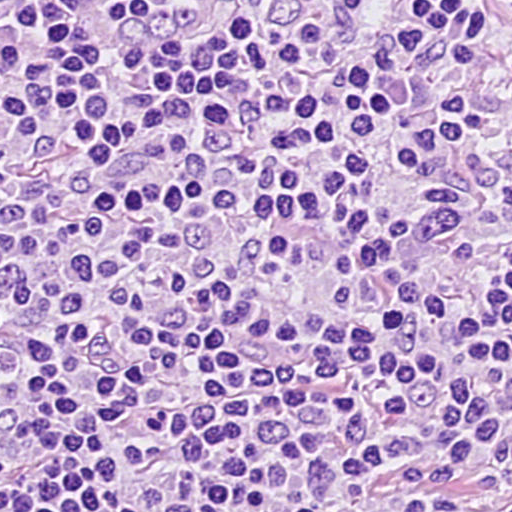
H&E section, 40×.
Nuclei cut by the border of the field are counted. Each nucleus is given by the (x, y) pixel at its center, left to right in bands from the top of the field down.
The field holds 289 nuclei.
Nuclei:
(9, 54), (27, 15), (49, 9), (56, 52), (57, 32), (70, 2), (72, 63), (78, 34), (86, 52), (116, 10)
(132, 31), (132, 57), (138, 6), (156, 58), (162, 25), (170, 47), (184, 16), (201, 57), (216, 42), (228, 58)
(240, 27), (254, 1), (254, 54), (273, 37), (284, 10), (289, 52), (309, 32), (328, 54), (342, 16), (351, 2)
(383, 43), (383, 59), (409, 38), (420, 7), (435, 50), (437, 18), (449, 4), (460, 15), (462, 54), (475, 23)
(14, 105), (27, 125), (35, 70), (38, 94), (65, 79), (65, 98), (87, 79), (95, 106), (128, 127), (141, 98)
(151, 117), (162, 80), (167, 106), (174, 64), (180, 107), (185, 81), (204, 84), (216, 112), (221, 78), (237, 85)
(247, 111), (274, 102), (306, 105), (339, 78), (352, 101), (358, 76), (361, 124), (378, 102), (397, 91), (404, 122)
(453, 103), (471, 119), (33, 189), (43, 145), (80, 184), (83, 128), (99, 153), (111, 133), (127, 163), (150, 191)
(153, 149), (177, 142), (193, 188), (194, 165), (216, 139), (221, 175), (248, 166), (266, 177), (269, 160), (288, 178)
(291, 138), (323, 131), (334, 182), (355, 163), (366, 185), (406, 155), (424, 138), (424, 169), (438, 161), (449, 129)
(456, 180), (471, 160), (487, 176), (5, 242), (10, 213), (27, 243), (39, 213), (52, 246), (53, 199), (62, 234)
(72, 227), (92, 225), (104, 201), (130, 248), (133, 200), (144, 233), (169, 239), (173, 198), (195, 210), (197, 235)
(223, 198), (248, 255), (263, 206), (277, 244), (284, 204), (296, 253), (309, 204), (340, 210), (356, 220), (367, 254)
(380, 214), (381, 248), (397, 227), (435, 223), (441, 195), (463, 250), (490, 216), (507, 194), (9, 277), (21, 293)
(29, 316), (43, 303), (51, 288), (70, 302), (82, 266), (107, 267), (118, 295), (136, 301), (174, 318), (177, 281)
(202, 266), (202, 295), (221, 289), (228, 317), (230, 271), (242, 307), (248, 292), (268, 267), (341, 293), (343, 264)
(391, 275), (392, 319), (407, 292), (434, 305), (488, 319), (496, 295), (506, 313), (508, 278), (7, 361), (36, 383)
(39, 350), (48, 370), (61, 332), (70, 363), (79, 331), (98, 344), (109, 365), (128, 323), (133, 373), (141, 335)
(155, 352), (168, 337), (168, 359), (192, 339), (203, 322), (205, 364), (213, 339), (226, 358), (235, 378), (260, 327)
(261, 377), (284, 373), (286, 331), (314, 322), (321, 352), (327, 369), (333, 333), (359, 352), (361, 335), (387, 363)
(405, 373), (406, 333), (426, 363), (468, 326), (478, 349), (494, 374), (500, 350), (7, 419), (11, 390), (23, 427)
(40, 424), (45, 408), (50, 438), (57, 387), (65, 405), (72, 441), (86, 423), (93, 443), (105, 384), (107, 413)
(128, 395), (153, 423), (160, 415), (177, 423), (202, 415), (213, 387), (214, 434), (230, 429), (237, 407), (270, 400)
(272, 431), (293, 397), (307, 440), (311, 414), (319, 396), (343, 403), (354, 429), (395, 405), (403, 445), (422, 392)
(426, 430), (445, 437), (451, 415), (459, 390), (475, 410), (486, 428), (3, 498), (14, 492), (22, 502), (43, 509)
(47, 489), (53, 468), (69, 463), (69, 505), (71, 481), (87, 473), (89, 498), (105, 467), (110, 498), (125, 509)
(132, 453), (151, 496), (152, 450), (177, 508), (183, 489), (185, 475), (192, 448), (206, 508), (217, 493), (234, 466)
(238, 493), (249, 449), (254, 497), (255, 474), (276, 474), (290, 449), (294, 496), (303, 510), (319, 477), (353, 489)
(354, 466), (371, 454), (411, 473), (414, 506), (441, 473), (443, 505), (460, 450), (487, 481), (501, 450)